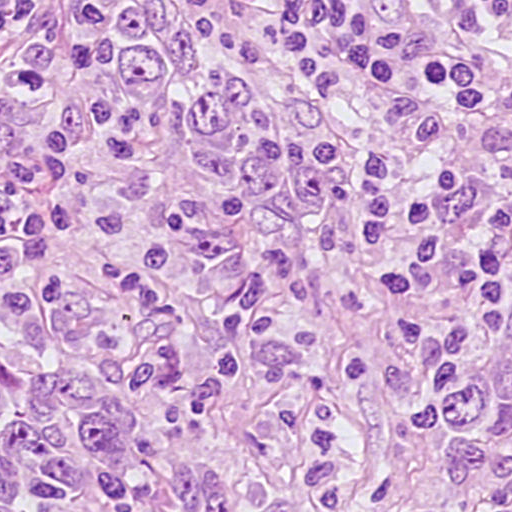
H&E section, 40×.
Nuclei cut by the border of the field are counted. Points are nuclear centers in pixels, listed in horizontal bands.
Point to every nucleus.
(1, 19), (22, 8), (37, 56), (41, 20), (50, 35), (80, 56), (91, 12), (104, 51), (132, 22), (155, 12)
(180, 50), (195, 1), (204, 26), (226, 39), (237, 7), (248, 51), (269, 30), (291, 9), (295, 40), (318, 11)
(337, 12), (344, 41), (357, 23), (359, 54), (387, 9), (388, 40), (417, 43), (468, 20), (477, 61), (499, 6)
(31, 79), (71, 119), (100, 111), (127, 118), (139, 64), (176, 115), (208, 113), (214, 73), (236, 90), (259, 118)
(306, 113), (307, 65), (325, 81), (381, 70), (404, 106), (435, 72), (461, 74), (469, 97), (5, 134), (20, 171)
(54, 166), (55, 141), (81, 176), (119, 148), (135, 185), (211, 161), (257, 175), (270, 147), (295, 153), (307, 183)
(323, 152), (337, 175), (337, 191), (369, 187), (375, 165), (426, 128), (445, 179), (460, 130), (497, 139), (1, 224)
(5, 195), (33, 223), (34, 247), (59, 217), (110, 222), (174, 221), (187, 206), (210, 241), (232, 205), (265, 219)
(326, 238), (348, 245), (372, 231), (379, 206), (418, 212), (426, 247), (454, 203), (499, 218), (4, 259), (17, 302)
(51, 289), (74, 304), (110, 270), (130, 281), (147, 296), (155, 257), (162, 309), (228, 266), (252, 292), (278, 260)
(297, 289), (350, 302), (395, 282), (419, 274), (467, 276), (488, 262), (490, 290), (7, 378), (32, 335), (59, 320)
(105, 340), (110, 370), (141, 375), (143, 328), (166, 327), (166, 351), (166, 374), (226, 365), (231, 320), (261, 324)
(274, 373), (275, 353), (304, 336), (316, 383), (355, 367), (397, 379), (409, 330), (430, 351), (443, 374), (455, 338)
(492, 320), (22, 439), (41, 409), (42, 385), (54, 435), (77, 384), (97, 433), (116, 414), (145, 447), (172, 414)
(197, 406), (206, 388), (286, 416), (322, 410), (322, 437), (367, 404), (401, 429), (425, 417), (464, 405), (502, 419)
(8, 480), (47, 490), (61, 471), (111, 484), (122, 507), (141, 491), (185, 486), (213, 493), (256, 493), (279, 507)
(318, 472), (328, 498), (381, 489), (457, 470), (465, 452), (499, 496), (501, 466)
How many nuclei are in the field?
The field holds 167 nuclei.